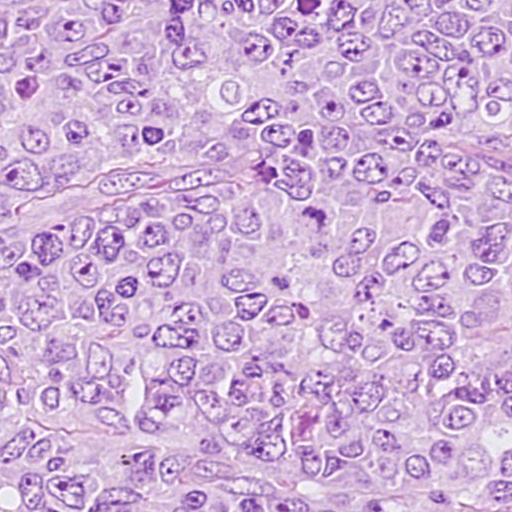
Tissue section, hematoxylin and eosin, high power.
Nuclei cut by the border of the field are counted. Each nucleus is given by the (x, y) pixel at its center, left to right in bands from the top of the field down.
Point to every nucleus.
(3, 27), (6, 61), (31, 16), (39, 60), (68, 30), (87, 54), (92, 2), (110, 13), (174, 30), (180, 5)
(187, 55), (207, 9), (227, 6), (244, 4), (256, 46), (269, 5), (283, 27), (287, 58), (306, 38), (307, 5)
(340, 14), (352, 45), (367, 15), (392, 19), (419, 5), (433, 44), (439, 2), (452, 23), (465, 56), (477, 3)
(488, 39), (27, 87), (68, 84), (107, 68), (127, 86), (129, 105), (229, 91), (261, 110), (295, 86), (329, 104)
(333, 69), (364, 91), (377, 112), (415, 119), (416, 64), (431, 93), (441, 118), (461, 88), (492, 107), (500, 89)
(2, 152), (21, 175), (34, 139), (63, 168), (75, 129), (125, 182), (127, 133), (152, 134), (198, 179), (217, 152)
(238, 129), (265, 171), (278, 134), (295, 179), (306, 136), (333, 137), (334, 165), (370, 168), (398, 138), (404, 176)
(427, 152), (457, 181), (460, 163), (497, 164), (500, 187), (10, 254), (46, 246), (81, 231), (108, 215), (108, 242)
(130, 216), (152, 207), (154, 234), (183, 220), (207, 204), (215, 222), (247, 220), (315, 216), (361, 239), (382, 196)
(434, 195), (439, 230), (492, 244), (27, 269), (37, 312), (48, 287), (83, 269), (84, 310), (103, 301), (117, 314)
(126, 286), (163, 269), (186, 312), (239, 279), (249, 305), (279, 315), (280, 281), (302, 310), (346, 265), (368, 286)
(400, 256), (429, 276), (434, 305), (478, 273), (487, 305), (4, 370), (6, 332), (55, 375), (58, 351), (98, 360)
(113, 380), (141, 330), (175, 335), (182, 369), (210, 373), (227, 336), (251, 369), (332, 333), (354, 341), (372, 352)
(402, 338), (434, 333), (442, 366), (469, 320), (505, 382), (16, 445), (22, 395), (50, 396), (87, 389), (111, 417)
(148, 425), (165, 401), (210, 444), (212, 406), (233, 431), (238, 393), (269, 439), (276, 398), (318, 384), (335, 424)
(343, 406), (369, 397), (384, 440), (387, 414), (457, 416), (469, 394), (507, 407), (30, 489), (39, 450), (55, 463)
(68, 490), (119, 495), (142, 468), (173, 466), (195, 499), (211, 468), (249, 485), (249, 505), (292, 505), (309, 460)
(331, 465), (350, 449), (386, 467), (416, 465), (438, 496), (441, 452), (500, 490), (507, 463)
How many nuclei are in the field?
The field holds 178 nuclei.